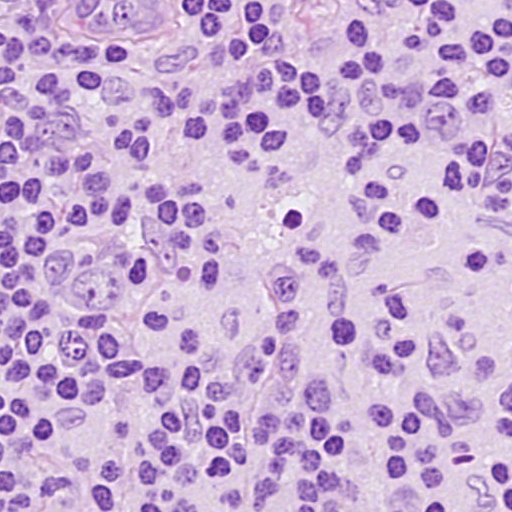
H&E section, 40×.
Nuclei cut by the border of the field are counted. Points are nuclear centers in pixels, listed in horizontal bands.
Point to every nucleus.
(1, 38), (12, 49), (25, 22), (38, 45), (43, 3), (65, 49), (85, 7), (86, 52), (98, 22), (114, 52)
(122, 12), (175, 59), (191, 5), (209, 24), (216, 54), (218, 4), (236, 47), (252, 11), (257, 32), (272, 44)
(275, 13), (356, 32), (370, 5), (371, 61), (412, 41), (418, 1), (432, 27), (442, 9), (451, 51), (480, 42)
(502, 27), (5, 74), (13, 98), (13, 127), (36, 112), (47, 83), (87, 79), (112, 120), (114, 90), (141, 123)
(161, 102), (183, 97), (194, 127), (207, 106), (230, 108), (240, 89), (255, 121), (263, 80), (284, 69), (286, 96)
(308, 81), (315, 105), (331, 123), (339, 100), (350, 69), (369, 96), (390, 90), (411, 94), (442, 119), (443, 87)
(479, 102), (497, 66), (1, 171), (7, 152), (8, 190), (30, 189), (33, 143), (56, 165), (82, 161), (95, 181)
(122, 138), (139, 147), (189, 188), (231, 131), (238, 155), (272, 139), (353, 164), (356, 136), (368, 150), (374, 189)
(379, 128), (395, 171), (407, 132), (452, 176), (458, 148), (473, 178), (476, 153), (496, 167), (504, 184), (507, 140)
(4, 238), (9, 222), (33, 245), (43, 221), (76, 215), (98, 205), (119, 209), (155, 192), (162, 242), (166, 211)
(192, 214), (210, 245), (229, 201), (291, 218), (307, 254), (357, 205), (365, 242), (388, 221), (425, 206), (495, 202)
(2, 300), (8, 256), (10, 279), (20, 297), (27, 271), (38, 309), (58, 266), (95, 288), (137, 270), (183, 273)
(208, 273), (284, 287), (326, 267), (335, 297), (357, 263), (378, 289), (394, 305), (475, 260), (4, 354), (14, 327)
(17, 370), (32, 341), (46, 372), (72, 345), (88, 367), (91, 320), (106, 345), (123, 367), (153, 377), (154, 320)
(188, 340), (190, 377), (230, 321), (253, 368), (267, 345), (285, 320), (288, 359), (342, 330), (381, 362), (382, 327)
(403, 347), (439, 356), (455, 321), (466, 340), (483, 367), (1, 402), (6, 424), (18, 407), (42, 429), (66, 387)
(69, 416), (92, 392), (120, 428), (157, 438), (170, 421), (191, 420), (207, 410), (215, 436), (218, 390), (231, 420)
(265, 427), (285, 445), (293, 420), (316, 396), (318, 427), (333, 444), (343, 425), (379, 414), (395, 442), (410, 422)
(431, 411), (459, 446), (461, 409), (504, 426), (506, 398), (0, 451), (5, 480), (19, 500), (53, 484), (80, 463)
(101, 496), (109, 470), (146, 472), (149, 507), (166, 494), (169, 455), (183, 506), (185, 473), (217, 466), (231, 497)
(236, 452), (263, 491), (275, 465), (305, 508), (306, 490), (309, 459), (327, 480), (330, 505), (348, 490), (395, 466)
(425, 453), (430, 476), (434, 507), (461, 458), (477, 483), (486, 501), (499, 472), (508, 498)
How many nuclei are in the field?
The field holds 218 nuclei.